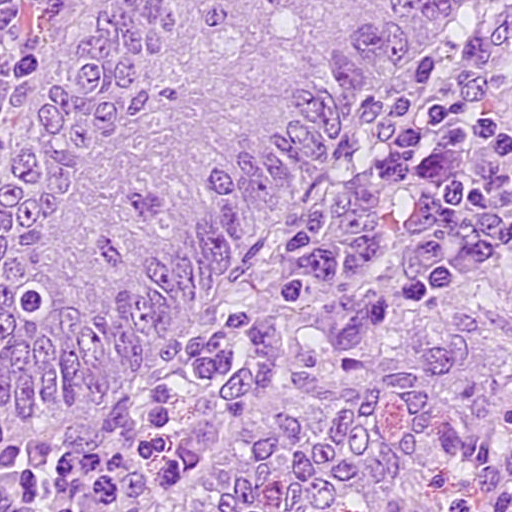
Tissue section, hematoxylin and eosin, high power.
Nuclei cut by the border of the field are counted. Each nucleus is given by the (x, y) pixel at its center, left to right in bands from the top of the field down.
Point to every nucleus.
(7, 14), (26, 17), (49, 13), (111, 34), (146, 8), (153, 42), (167, 22), (215, 15), (366, 41), (393, 41)
(436, 9), (472, 47), (499, 33), (3, 90), (19, 94), (25, 65), (53, 121), (58, 95), (82, 103), (87, 78)
(104, 114), (106, 76), (124, 72), (137, 102), (169, 93), (318, 109), (344, 104), (346, 71), (366, 100), (371, 111)
(399, 106), (423, 68), (436, 114), (457, 107), (463, 76), (474, 89), (487, 106), (497, 80), (25, 165), (53, 187)
(79, 136), (220, 181), (246, 162), (266, 188), (274, 165), (284, 145), (306, 141), (313, 187), (340, 147), (359, 178)
(385, 130), (392, 167), (407, 137), (407, 155), (430, 165), (455, 136), (484, 128), (492, 162), (2, 246), (5, 219)
(10, 194), (27, 212), (30, 237), (109, 251), (146, 204), (208, 249), (230, 219), (253, 250), (297, 241), (315, 220)
(340, 204), (358, 221), (366, 245), (367, 196), (390, 220), (429, 215), (431, 252), (438, 233), (453, 192), (476, 198)
(490, 224), (6, 294), (13, 268), (30, 300), (122, 300), (140, 314), (159, 276), (159, 311), (183, 273), (238, 271)
(291, 290), (318, 263), (350, 264), (377, 310), (413, 290), (439, 277), (6, 322), (7, 347), (12, 370), (30, 328)
(43, 352), (68, 320), (68, 372), (93, 364), (101, 324), (126, 342), (170, 349), (195, 347), (204, 367), (215, 341)
(223, 361), (237, 320), (257, 334), (266, 371), (306, 357), (351, 364), (352, 330), (400, 379), (444, 356), (464, 322)
(24, 396), (48, 385), (82, 437), (116, 414), (128, 430), (158, 417), (158, 444), (160, 394), (205, 433), (235, 408)
(237, 384), (264, 447), (287, 423), (323, 389), (340, 425), (358, 439), (369, 401), (391, 418), (407, 444), (413, 400)
(421, 421), (447, 437), (469, 444), (480, 406), (508, 416), (9, 455), (28, 486), (38, 452), (62, 473), (65, 510)
(89, 461), (104, 489), (114, 461), (133, 484), (144, 449), (168, 473), (187, 457), (226, 502), (243, 491), (261, 474)
(272, 494), (292, 495), (302, 466), (320, 493), (322, 453), (344, 470), (392, 461), (437, 481), (458, 505), (482, 454)
(488, 478), (502, 502)
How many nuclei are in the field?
The field holds 172 nuclei.